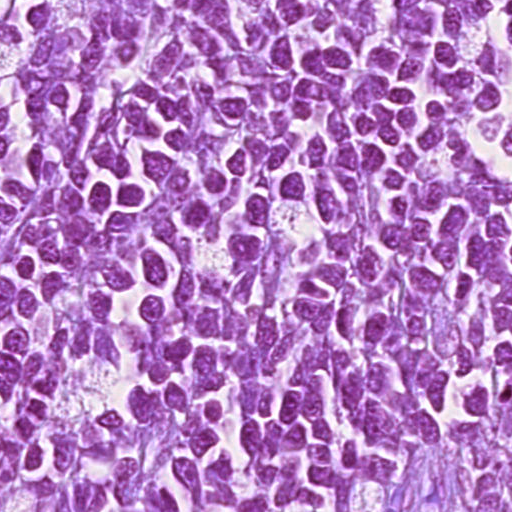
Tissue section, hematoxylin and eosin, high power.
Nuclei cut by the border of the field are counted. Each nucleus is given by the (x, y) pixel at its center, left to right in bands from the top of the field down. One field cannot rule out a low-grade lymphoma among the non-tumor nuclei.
Tumor nuclei:
(9, 34); (38, 15); (42, 52); (92, 54); (124, 28); (126, 52); (138, 6); (165, 61); (176, 23); (181, 3)
(203, 41); (217, 19); (252, 32); (253, 2); (281, 53); (283, 2); (292, 13); (312, 62); (323, 19); (336, 58)
(341, 6); (351, 37); (363, 14); (383, 57); (405, 3); (445, 54); (451, 20); (474, 8); (486, 60); (507, 7)
(509, 31); (3, 117); (36, 102); (59, 96); (133, 113); (145, 92); (175, 110); (202, 93); (218, 66); (233, 107)
(279, 123); (280, 91); (301, 109); (311, 90); (364, 124); (369, 90); (400, 95); (406, 117); (409, 69); (434, 110)
(456, 80); (487, 98); (3, 147); (17, 190); (34, 161); (49, 170); (69, 156); (78, 174); (104, 156); (121, 166)
(147, 129); (156, 165); (176, 139); (178, 181); (214, 181); (237, 163); (255, 148); (277, 156); (291, 187); (316, 151)
(342, 144); (346, 182); (371, 158); (388, 134); (393, 180); (424, 174); (430, 137); (463, 156); (507, 142); (7, 213)
(48, 251); (68, 201); (77, 230); (99, 197); (112, 229); (129, 195); (165, 230); (195, 213); (243, 247); (256, 210)
(325, 203); (341, 244); (404, 233); (445, 253); (453, 222); (482, 251); (487, 197); (496, 226); (6, 297); (25, 267)
(26, 303); (51, 285); (70, 258); (100, 306); (115, 275); (151, 309); (153, 267); (183, 289); (244, 285); (311, 289)
(313, 313); (331, 274); (367, 263); (424, 280); (498, 280); (501, 319); (16, 341); (16, 372); (58, 340); (81, 339)
(104, 345); (158, 372); (177, 350); (204, 359); (207, 322); (233, 322); (243, 361); (272, 338); (345, 320); (347, 381)
(375, 327); (377, 377); (407, 361); (415, 326); (426, 371); (463, 360); (476, 332); (502, 353); (24, 428); (36, 408)
(45, 384); (109, 420); (146, 406); (175, 397); (198, 434); (208, 384); (212, 410); (247, 398); (252, 439); (264, 402)
(272, 436); (300, 406); (304, 445); (321, 430); (380, 427); (402, 401); (422, 426); (437, 390); (463, 431); (475, 402)
(505, 393); (507, 422); (10, 452); (33, 456); (42, 487); (62, 500); (63, 451); (81, 494); (97, 498); (100, 450)
(127, 481); (150, 497); (166, 500); (187, 476); (218, 469); (221, 495); (253, 504); (265, 472); (286, 492); (311, 498)
(321, 475); (343, 493); (348, 454); (374, 468); (489, 495)
Non-tumor nuclei:
(270, 21); (412, 21); (83, 106); (212, 229); (398, 206); (463, 285); (479, 457)
Diffuse large B-cell lymphoma.
185 of 192 nuclei (96%) belong to lymphoma cells.
The typical tumor nucleus covers about 1.5 times the area of a non-tumor nucleus.